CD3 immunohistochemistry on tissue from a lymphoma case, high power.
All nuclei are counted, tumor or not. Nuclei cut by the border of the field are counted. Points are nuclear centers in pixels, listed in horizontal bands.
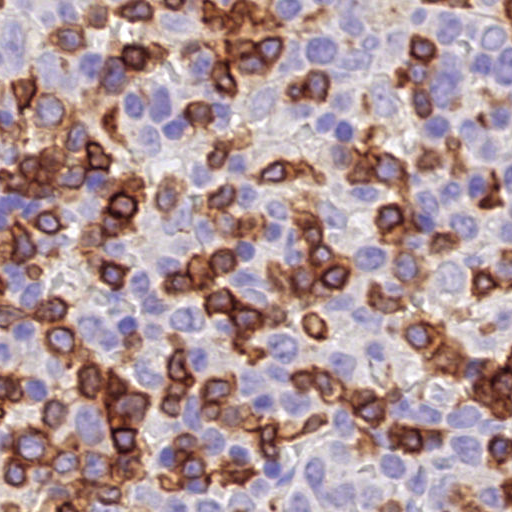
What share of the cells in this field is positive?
48%: 98 of 205.
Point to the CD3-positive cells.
(67, 40) (97, 15) (133, 57) (136, 11) (158, 53) (173, 3) (270, 47) (422, 49) (24, 90) (198, 112)
(223, 76) (252, 64) (293, 91) (318, 84) (416, 73) (422, 104) (28, 165) (40, 189) (53, 157) (71, 176)
(76, 137) (97, 156) (134, 183) (217, 156) (274, 172) (341, 156) (359, 173) (388, 168) (428, 160) (21, 244)
(46, 222) (91, 235) (111, 225) (122, 205) (166, 198) (221, 197) (225, 223) (250, 224) (313, 235) (321, 255)
(388, 217) (443, 241) (9, 314) (33, 272) (51, 309) (113, 275) (179, 282) (199, 270) (219, 301) (222, 261)
(247, 318) (302, 278) (319, 291) (335, 277) (384, 302) (404, 265) (484, 281) (60, 340) (89, 379) (133, 341)
(177, 366) (302, 379) (314, 325) (417, 335) (446, 359) (472, 369) (3, 386) (15, 388) (29, 446) (54, 413)
(115, 384) (124, 440) (131, 405) (170, 407) (176, 388) (185, 440) (210, 412) (215, 389) (232, 417) (251, 422)
(267, 433) (311, 423) (329, 387) (362, 397) (372, 411) (410, 440) (503, 384) (15, 474) (64, 462) (67, 507)
(95, 465) (109, 493) (168, 483) (192, 467) (197, 484) (268, 449) (499, 449) (506, 493)
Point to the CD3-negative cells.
(11, 45) (65, 11) (89, 63) (201, 62) (287, 9) (321, 50) (351, 24) (356, 60) (370, 42) (418, 15)
(447, 27) (481, 63) (493, 38) (5, 116) (48, 109) (112, 74) (133, 105) (160, 106) (221, 114) (263, 103)
(325, 122) (382, 101) (435, 125) (444, 86) (499, 118) (504, 67) (9, 155) (96, 181) (148, 140) (175, 128)
(201, 175) (237, 163) (344, 131) (467, 131) (476, 187) (508, 180) (2, 222) (10, 203) (31, 208) (51, 241)
(87, 207) (114, 247) (177, 218) (203, 232) (243, 250) (246, 196) (272, 232) (276, 210) (291, 249) (332, 215)
(365, 193) (426, 202) (426, 223) (449, 195) (463, 225) (14, 279) (30, 295) (139, 283) (154, 303) (167, 264)
(180, 318) (196, 319) (249, 279) (254, 296) (341, 302) (362, 313) (368, 257) (450, 276) (4, 353) (24, 330)
(54, 366) (88, 326) (108, 341) (127, 324) (148, 378) (197, 358) (250, 380) (277, 371) (281, 346) (342, 363)
(375, 352) (35, 390) (89, 424) (192, 414) (212, 442) (262, 401) (294, 403) (343, 423) (415, 412) (432, 442)
(463, 416) (490, 427) (167, 457) (175, 503) (208, 505) (240, 454) (241, 500) (259, 488) (272, 468) (299, 502)
(314, 472) (339, 453) (339, 494) (392, 465) (418, 481) (466, 449) (489, 497)